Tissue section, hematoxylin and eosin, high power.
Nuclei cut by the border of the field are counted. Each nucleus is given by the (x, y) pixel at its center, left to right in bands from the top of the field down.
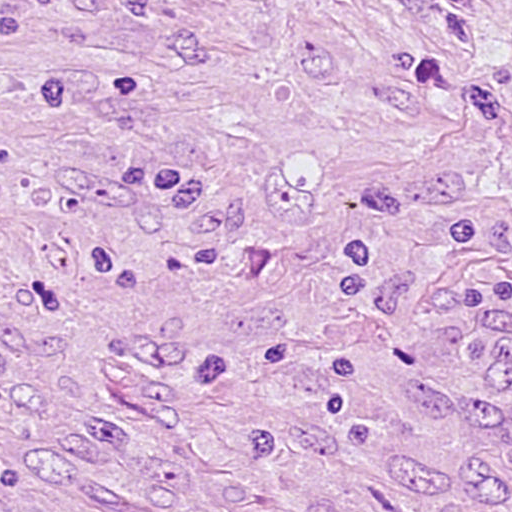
The field holds 84 nuclei.
Nuclei:
(8, 25) (44, 1) (73, 34) (85, 4) (136, 6) (187, 47) (317, 62) (402, 60) (419, 6) (456, 25)
(52, 91) (83, 79) (124, 84) (125, 122) (398, 98) (429, 72) (481, 100) (501, 75) (3, 155) (94, 187)
(133, 175) (165, 178) (436, 188) (40, 195) (67, 204) (148, 217) (187, 193) (206, 255) (207, 221) (234, 214)
(286, 198) (356, 251) (380, 200) (462, 230) (499, 228) (24, 296) (45, 295) (59, 259) (101, 259) (126, 279)
(173, 263) (256, 259) (352, 283) (393, 289) (446, 297) (472, 297) (502, 289) (11, 337) (47, 346) (116, 346)
(144, 349) (170, 352) (171, 326) (210, 367) (276, 352) (342, 366) (402, 356) (449, 336) (476, 346) (497, 320)
(497, 377) (502, 348) (27, 397) (67, 385) (78, 446) (106, 431) (158, 390) (165, 415) (261, 443) (313, 438)
(334, 403) (357, 434) (429, 400) (480, 413) (9, 476) (49, 466) (98, 491) (159, 495) (166, 472) (233, 493)
(321, 506) (379, 497) (416, 475) (482, 482)